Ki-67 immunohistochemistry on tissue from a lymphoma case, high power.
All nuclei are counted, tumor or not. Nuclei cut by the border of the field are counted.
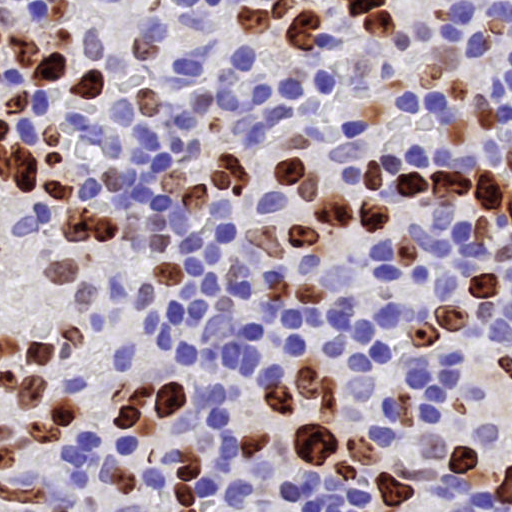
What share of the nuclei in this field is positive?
About 38%, of roughly 250 counted.